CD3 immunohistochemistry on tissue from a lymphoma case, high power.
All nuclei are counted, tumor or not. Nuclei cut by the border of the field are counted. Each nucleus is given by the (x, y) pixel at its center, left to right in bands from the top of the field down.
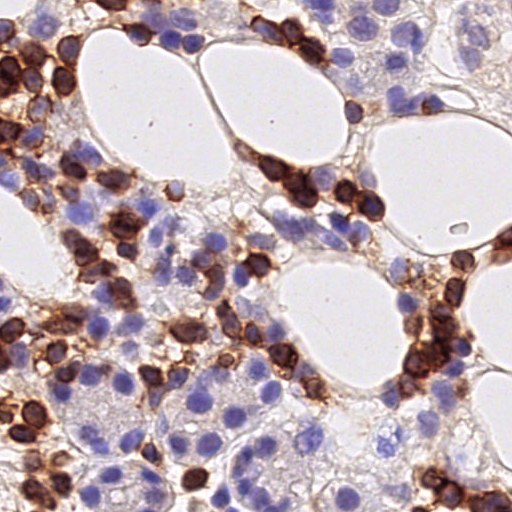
Positive:
(5, 29), (32, 53), (68, 49), (112, 3), (138, 34), (267, 31), (290, 30), (310, 50), (5, 85), (10, 66)
(31, 79), (39, 108), (63, 80), (352, 111), (432, 104), (8, 129), (68, 191), (72, 167), (114, 180), (174, 190)
(271, 167), (294, 181), (344, 190), (28, 198), (47, 203), (80, 247), (124, 224), (127, 249), (307, 197), (370, 205)
(97, 271), (121, 287), (200, 258), (213, 282), (258, 263), (440, 311), (454, 290), (462, 259), (12, 329), (56, 351)
(68, 371), (150, 374), (189, 331), (224, 360), (228, 320), (251, 333), (279, 353), (412, 324), (416, 365), (444, 330)
(461, 347), (5, 415), (21, 433), (34, 413), (157, 394), (312, 387), (37, 493), (62, 483), (149, 452), (193, 478)
(433, 477), (449, 495), (491, 503)
Negative:
(44, 25), (154, 19), (169, 38), (183, 18), (192, 42), (320, 4), (322, 16), (341, 55), (362, 27), (385, 6)
(394, 62), (408, 36), (470, 57), (477, 35), (402, 100), (2, 158), (9, 179), (31, 137), (35, 168), (84, 152)
(324, 177), (368, 176), (79, 211), (148, 207), (155, 235), (215, 241), (261, 239), (286, 226), (324, 234), (338, 221)
(358, 233), (459, 227), (3, 301), (102, 292), (161, 271), (185, 274), (241, 275), (242, 306), (397, 269), (405, 302)
(20, 354), (89, 375), (97, 327), (123, 383), (128, 324), (177, 376), (211, 377), (256, 368), (275, 332), (452, 368)
(62, 391), (87, 431), (99, 445), (132, 439), (177, 443), (198, 401), (208, 444), (233, 418), (264, 444), (269, 391)
(309, 438), (390, 397), (428, 422), (442, 392), (90, 496), (110, 474), (150, 475), (154, 495), (220, 496), (231, 509)
(241, 462), (243, 485), (258, 497), (278, 507), (346, 498)
46% of the counted nuclei are positive (63 of 138).